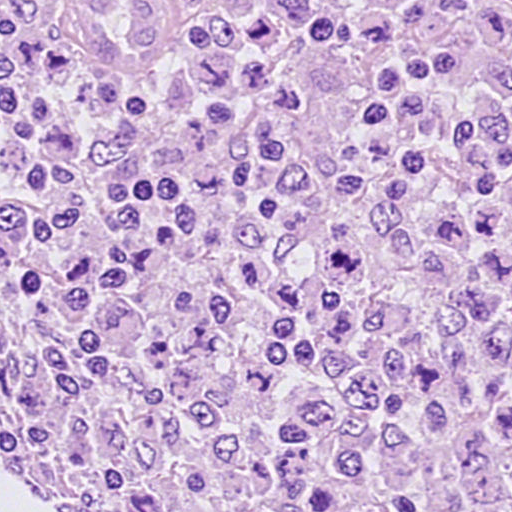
H&E section, 40×.
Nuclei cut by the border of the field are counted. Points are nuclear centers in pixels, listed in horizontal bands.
Nuclei:
(6, 26) (26, 7) (29, 49) (53, 32) (55, 59) (103, 48) (141, 8) (145, 36) (198, 36) (221, 30)
(262, 31) (294, 7) (321, 28) (344, 31) (373, 33) (412, 13) (442, 62) (489, 25) (5, 65) (7, 99)
(39, 108) (84, 90) (107, 91) (135, 104) (218, 112) (255, 76) (287, 98) (326, 80) (374, 113) (386, 79)
(410, 105) (418, 68) (495, 127) (501, 73) (11, 157) (23, 128) (36, 177) (59, 139) (61, 174) (103, 152)
(116, 191) (124, 135) (126, 168) (142, 189) (166, 188) (167, 155) (238, 146) (240, 173) (262, 128) (271, 149)
(290, 178) (325, 164) (348, 152) (348, 183) (378, 149) (395, 188) (412, 160) (462, 132) (478, 155) (486, 182)
(504, 156) (11, 217) (41, 229) (65, 217) (76, 199) (116, 255) (128, 217) (164, 233) (184, 217) (211, 235)
(249, 236) (266, 207) (285, 245) (339, 230) (384, 217) (400, 241) (445, 229) (487, 220) (30, 282) (76, 298)
(78, 268) (112, 277) (114, 315) (140, 258) (182, 300) (219, 308) (249, 273) (291, 294) (329, 299) (343, 260)
(431, 261) (450, 319) (480, 311) (9, 374) (30, 366) (54, 358) (66, 383) (88, 340) (97, 364) (129, 379)
(276, 352) (282, 327) (303, 351) (333, 365) (341, 322) (374, 320) (393, 363) (425, 376) (452, 354) (499, 341)
(7, 441) (31, 402) (38, 434) (79, 426) (118, 440) (153, 396) (171, 429) (202, 413) (218, 396) (225, 446)
(292, 434) (317, 412) (354, 426) (360, 396) (392, 402) (392, 434) (434, 414) (504, 417) (76, 459) (86, 498)
(113, 478) (143, 503) (144, 452) (195, 480) (260, 469) (290, 507) (295, 488) (319, 499) (350, 462) (402, 504)
The field holds 140 nuclei.